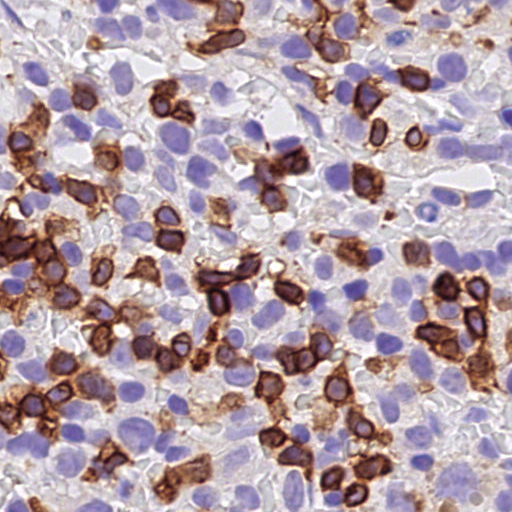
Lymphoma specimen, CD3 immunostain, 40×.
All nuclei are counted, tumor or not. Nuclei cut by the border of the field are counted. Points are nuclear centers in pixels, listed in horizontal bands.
CD3-positive cells: 63 (36% of all counted)
Positive:
(222, 40) (228, 11) (315, 35) (331, 50) (403, 3) (83, 98) (159, 104) (166, 86) (183, 113) (366, 97)
(415, 78) (18, 140) (80, 190) (106, 159) (266, 171) (294, 161) (363, 182) (377, 131) (412, 136) (17, 246)
(44, 251) (167, 215) (169, 240) (273, 198) (415, 251) (51, 272) (66, 296) (101, 310) (102, 271) (145, 268)
(217, 276) (218, 301) (248, 267) (288, 292) (445, 286) (477, 287) (63, 363) (100, 338) (142, 345) (165, 359)
(181, 344) (224, 354) (289, 351) (305, 358) (320, 345) (431, 332) (450, 347) (475, 322) (7, 414) (31, 404)
(59, 392) (94, 385) (269, 385) (271, 436) (337, 388) (363, 428) (114, 460) (167, 485) (198, 467) (293, 455)
(332, 476) (355, 494) (372, 466)